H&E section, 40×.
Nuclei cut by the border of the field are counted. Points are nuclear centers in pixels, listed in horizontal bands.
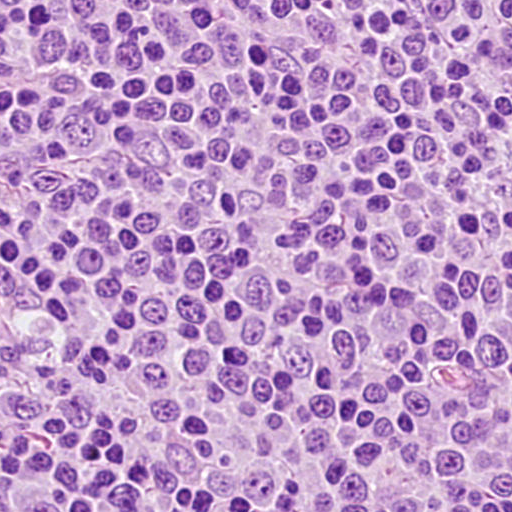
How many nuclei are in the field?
The field holds 326 nuclei.
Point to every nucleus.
(1, 45), (2, 21), (9, 2), (16, 14), (33, 29), (38, 14), (52, 46), (57, 8), (73, 55), (82, 6)
(99, 31), (102, 53), (123, 21), (128, 54), (137, 4), (154, 51), (162, 1), (163, 19), (176, 35), (186, 1)
(197, 53), (200, 16), (228, 44), (241, 3), (257, 13), (257, 54), (280, 7), (285, 61), (302, 3), (310, 55)
(322, 29), (326, 3), (353, 3), (358, 20), (369, 46), (378, 22), (392, 62), (399, 16), (413, 44), (415, 9)
(420, 63), (433, 38), (440, 8), (460, 32), (472, 8), (484, 47), (501, 58), (505, 8), (507, 36), (4, 69)
(5, 100), (20, 120), (27, 97), (45, 120), (55, 101), (64, 84), (101, 115), (102, 80), (120, 108), (133, 87)
(150, 108), (164, 83), (181, 111), (184, 80), (209, 117), (219, 95), (235, 83), (238, 114), (255, 81), (267, 97)
(273, 78), (278, 120), (286, 102), (290, 85), (298, 120), (317, 112), (319, 74), (339, 103), (343, 79), (385, 98)
(402, 121), (411, 91), (423, 124), (429, 76), (436, 92), (443, 119), (454, 89), (456, 69), (465, 113), (480, 99)
(495, 120), (502, 105), (4, 135), (12, 162), (15, 177), (38, 152), (48, 179), (56, 150), (76, 130), (87, 189)
(109, 176), (123, 133), (132, 171), (151, 149), (151, 179), (179, 137), (195, 159), (202, 191), (214, 170), (218, 149)
(228, 130), (241, 157), (265, 161), (278, 181), (288, 146), (300, 190), (304, 172), (314, 149), (334, 189), (335, 135)
(344, 166), (361, 186), (373, 128), (378, 153), (386, 180), (402, 168), (413, 190), (424, 147), (431, 177), (453, 179)
(458, 148), (471, 163), (476, 137), (489, 153), (494, 171), (500, 190), (3, 217), (8, 250), (25, 225), (32, 208)
(57, 251), (63, 198), (68, 238), (98, 229), (105, 204), (111, 247), (123, 207), (127, 237), (145, 222), (162, 244)
(184, 244), (188, 216), (213, 239), (227, 204), (243, 231), (249, 199), (277, 197), (294, 234), (322, 212), (329, 235)
(359, 241), (360, 221), (377, 203), (383, 246), (402, 210), (411, 228), (426, 242), (434, 206), (437, 225), (460, 194)
(463, 247), (468, 222), (490, 223), (507, 218), (5, 281), (27, 298), (29, 264), (44, 279), (55, 308), (69, 285)
(89, 260), (108, 287), (115, 271), (123, 318), (129, 296), (138, 262), (153, 310), (166, 269), (190, 309), (194, 275)
(213, 291), (220, 265), (232, 310), (241, 257), (259, 292), (283, 285), (288, 310), (305, 261), (315, 304), (333, 311)
(334, 271), (353, 262), (357, 300), (363, 276), (377, 293), (392, 319), (401, 296), (410, 269), (428, 314), (444, 295)
(450, 271), (467, 283), (490, 289), (506, 259), (508, 280), (2, 371), (12, 351), (38, 344), (45, 370), (71, 348)
(85, 365), (98, 375), (99, 354), (111, 336), (121, 362), (150, 343), (155, 375), (188, 331), (196, 361), (214, 332)
(233, 379), (234, 356), (252, 330), (260, 367), (281, 379), (298, 360), (312, 325), (323, 377), (343, 346), (353, 381)
(361, 336), (394, 383), (395, 350), (411, 371), (417, 333), (420, 355), (445, 348), (450, 377), (465, 359), (468, 324)
(490, 351), (509, 368), (19, 444), (24, 406), (54, 426), (64, 385), (69, 439), (76, 411), (100, 437), (103, 420)
(127, 425), (165, 410), (195, 425), (203, 447), (213, 391), (247, 408), (261, 389), (262, 444), (273, 420), (282, 400)
(302, 413), (317, 439), (321, 405), (346, 435), (347, 408), (364, 418), (374, 393), (382, 427), (394, 443), (404, 421)
(416, 402), (449, 406), (461, 432), (479, 393), (480, 427), (500, 414), (3, 507), (4, 482), (10, 464), (39, 461)
(44, 507), (58, 495), (66, 475), (79, 506), (89, 452), (103, 478), (114, 453), (124, 496), (137, 472), (164, 480)
(180, 458), (183, 497), (201, 500), (220, 483), (224, 459), (239, 504), (257, 485), (284, 502), (291, 486), (322, 501)
(336, 470), (353, 488), (354, 508), (366, 452), (404, 505), (409, 451), (424, 467), (434, 502), (448, 462), (454, 490)
(460, 508), (474, 498), (482, 459), (489, 507), (501, 484), (505, 505)